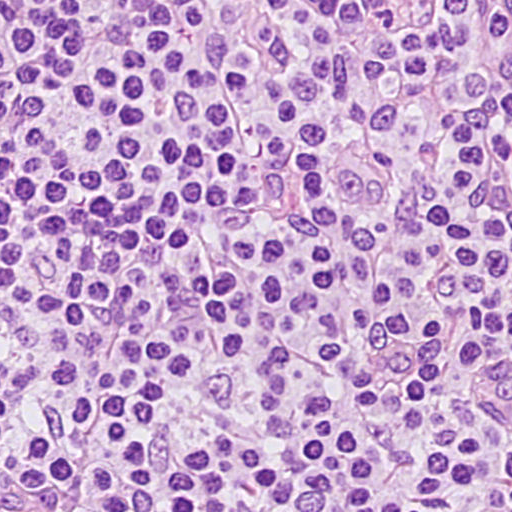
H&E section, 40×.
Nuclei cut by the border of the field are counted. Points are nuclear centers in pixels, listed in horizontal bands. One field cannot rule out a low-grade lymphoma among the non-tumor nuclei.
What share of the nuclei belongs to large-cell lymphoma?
None of the 305 nuclei belongs to large-cell lymphoma.
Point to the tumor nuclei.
None.
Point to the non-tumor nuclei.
(6, 10); (16, 3); (22, 39); (39, 1); (41, 15); (47, 56); (56, 27); (68, 5); (73, 38); (92, 18)
(118, 28); (121, 2); (132, 59); (138, 20); (141, 4); (156, 39); (159, 14); (173, 60); (179, 1); (192, 16)
(215, 50); (228, 14); (240, 59); (264, 33); (276, 2); (278, 51); (300, 15); (320, 35); (326, 6); (349, 12)
(371, 2); (384, 49); (385, 17); (410, 41); (422, 2); (432, 39); (445, 36); (454, 5); (460, 35); (481, 6)
(497, 24); (508, 5); (1, 108); (4, 86); (14, 115); (26, 73); (32, 105); (50, 82); (62, 66); (83, 94)
(104, 76); (107, 106); (129, 115); (132, 86); (156, 78); (159, 107); (185, 105); (193, 78); (208, 78); (215, 113)
(234, 80); (272, 89); (285, 111); (303, 87); (320, 66); (339, 68); (339, 92); (356, 113); (372, 68); (382, 117)
(414, 66); (414, 88); (444, 65); (447, 120); (470, 124); (474, 84); (489, 105); (506, 67); (507, 105); (3, 166)
(7, 146); (23, 188); (31, 164); (33, 136); (47, 147); (54, 191); (58, 160); (66, 174); (89, 179); (91, 139)
(114, 170); (124, 190); (127, 147); (150, 173); (169, 150); (183, 172); (192, 155); (193, 131); (219, 138); (224, 162)
(241, 171); (263, 130); (273, 184); (274, 145); (277, 162); (305, 161); (311, 133); (312, 183); (350, 183); (375, 190)
(381, 158); (428, 153); (461, 178); (470, 154); (496, 175); (501, 146); (3, 211); (3, 233); (9, 252); (28, 232)
(34, 211); (52, 224); (63, 248); (76, 216); (92, 227); (100, 206); (108, 238); (113, 221); (128, 238); (130, 212)
(144, 201); (151, 254); (154, 226); (167, 206); (177, 238); (189, 216); (191, 192); (214, 195); (231, 217); (243, 249)
(244, 196); (271, 249); (302, 225); (319, 253); (322, 215); (346, 225); (362, 238); (380, 227); (406, 206); (412, 227)
(427, 192); (432, 249); (437, 215); (448, 192); (457, 231); (478, 194); (493, 227); (498, 198); (509, 217); (5, 276)
(5, 312); (21, 294); (43, 265); (47, 302); (73, 313); (74, 284); (86, 257); (97, 290); (101, 314); (109, 262)
(116, 312); (123, 294); (136, 276); (140, 308); (169, 280); (172, 303); (188, 298); (189, 262); (199, 284); (215, 310)
(223, 283); (236, 300); (242, 319); (270, 288); (296, 266); (303, 301); (322, 279); (338, 270); (359, 267); (359, 317)
(380, 293); (404, 285); (411, 257); (445, 285); (465, 256); (472, 283); (474, 316); (491, 299); (495, 262); (20, 380)
(26, 335); (32, 371); (59, 339); (63, 373); (88, 341); (91, 368); (105, 380); (126, 377); (130, 350); (135, 327)
(156, 350); (178, 364); (179, 333); (199, 335); (231, 344); (262, 339); (263, 368); (265, 320); (276, 383); (278, 355)
(287, 323); (297, 373); (328, 323); (328, 350); (345, 367); (361, 379); (398, 361); (428, 350); (428, 371); (430, 328)
(468, 352); (487, 340); (493, 322); (493, 353); (498, 369); (509, 322); (37, 447); (53, 421); (76, 437); (80, 410)
(113, 405); (115, 431); (142, 411); (150, 391); (158, 447); (219, 388); (221, 421); (223, 444); (269, 402); (280, 427)
(306, 423); (317, 404); (322, 427); (345, 441); (365, 397); (380, 433); (390, 403); (411, 418); (414, 390); (435, 389)
(436, 418); (444, 436); (461, 411); (468, 445); (491, 434); (492, 411); (504, 388); (4, 480); (10, 461); (11, 501)
(32, 477); (47, 498); (59, 469); (101, 478); (115, 504); (134, 453); (139, 476); (141, 501); (179, 481); (182, 505)
(196, 459); (211, 482); (213, 506); (224, 465); (242, 507); (246, 487); (249, 457); (264, 476); (280, 491); (298, 465)
(309, 501); (312, 449); (319, 482); (330, 462); (358, 496); (360, 468); (389, 508); (399, 456); (427, 485); (434, 502)
(437, 462); (461, 473); (482, 469); (496, 499); (508, 464)